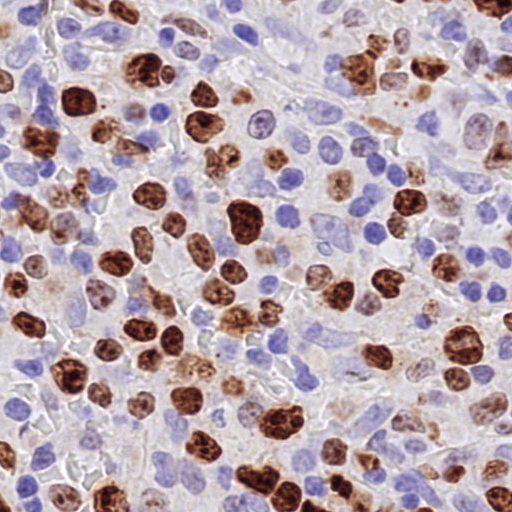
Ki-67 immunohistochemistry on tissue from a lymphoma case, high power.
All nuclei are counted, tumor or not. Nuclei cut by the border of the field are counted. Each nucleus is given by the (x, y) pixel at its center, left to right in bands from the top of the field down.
52% of the counted nuclei are positive (97 of 186).
Positive:
(89, 6) (123, 11) (187, 50) (190, 27) (353, 17) (375, 44) (401, 40) (474, 54) (493, 7) (5, 80)
(77, 101) (134, 112) (142, 70) (166, 73) (203, 95) (203, 126) (242, 96) (359, 72) (392, 81) (428, 66)
(502, 65) (40, 141) (81, 174) (103, 129) (130, 147) (220, 160) (274, 158) (339, 183) (414, 173) (478, 131)
(497, 155) (33, 213) (57, 196) (65, 228) (78, 195) (142, 243) (150, 195) (174, 224) (200, 251) (244, 220)
(397, 225) (410, 201) (442, 230) (449, 203) (16, 283) (37, 266) (99, 292) (116, 262) (165, 304) (218, 291)
(233, 271) (269, 312) (317, 276) (340, 294) (367, 303) (387, 281) (446, 267) (507, 319) (29, 324) (70, 375)
(106, 349) (139, 329) (150, 359) (173, 340) (193, 368) (236, 320) (377, 355) (418, 369) (456, 378) (463, 344)
(100, 393) (141, 404) (187, 399) (203, 447) (233, 386) (249, 412) (282, 420) (407, 421) (488, 408) (503, 425)
(3, 505) (6, 456) (64, 497) (111, 499) (153, 500) (259, 477) (286, 496) (311, 507) (333, 451) (341, 484)
(367, 460) (424, 510) (428, 471) (454, 472) (460, 456) (494, 468) (499, 498)
Negative:
(17, 56) (28, 15) (67, 27) (74, 58) (109, 31) (165, 37) (209, 62) (232, 4) (245, 33) (328, 6)
(332, 62) (453, 30) (506, 25) (9, 110) (31, 75) (43, 116) (45, 92) (159, 111) (261, 123) (322, 111)
(338, 85) (354, 127) (427, 123) (1, 131) (4, 151) (21, 174) (45, 167) (100, 182) (119, 160) (150, 138)
(183, 188) (263, 185) (291, 176) (296, 139) (330, 150) (364, 145) (375, 163) (395, 174) (473, 181) (10, 200)
(10, 250) (88, 236) (226, 247) (286, 215) (324, 249) (332, 230) (365, 200) (375, 232) (425, 246) (486, 212)
(81, 261) (136, 304) (199, 315) (268, 283) (281, 256) (471, 289) (475, 256) (495, 293) (501, 257) (28, 366)
(260, 357) (278, 342) (303, 375) (326, 336) (421, 321) (482, 373) (505, 347) (16, 408) (91, 438) (175, 418)
(219, 419) (372, 418) (377, 441) (414, 445) (26, 486) (32, 505) (42, 457) (163, 468) (192, 476) (224, 476)
(234, 503) (256, 503) (303, 460) (314, 485) (374, 474) (409, 500) (415, 486) (469, 503) (504, 450)